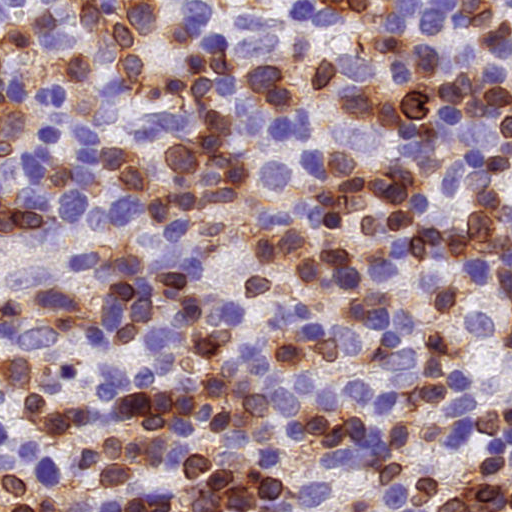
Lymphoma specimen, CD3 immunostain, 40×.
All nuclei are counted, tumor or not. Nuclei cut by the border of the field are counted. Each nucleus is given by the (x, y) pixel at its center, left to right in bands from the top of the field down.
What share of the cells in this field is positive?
52%: 129 of 246.
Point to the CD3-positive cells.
(18, 37); (45, 23); (89, 16); (122, 35); (141, 18); (185, 31); (195, 62); (220, 62); (357, 4); (386, 45)
(470, 5); (481, 17); (493, 36); (12, 125); (78, 69); (131, 67); (153, 93); (175, 86); (201, 86); (217, 123)
(262, 77); (278, 96); (323, 74); (356, 104); (389, 117); (414, 105); (425, 64); (450, 93); (463, 83); (475, 107)
(498, 96); (506, 126); (5, 149); (60, 175); (111, 157); (132, 178); (181, 160); (210, 178); (211, 146); (222, 161)
(235, 174); (340, 163); (351, 185); (377, 185); (400, 176); (426, 131); (497, 163); (506, 147); (5, 219); (26, 219)
(157, 210); (185, 200); (214, 228); (217, 196); (264, 251); (291, 240); (327, 197); (332, 220); (369, 225); (395, 193)
(400, 219); (416, 247); (431, 235); (457, 246); (480, 227); (487, 198); (9, 308); (57, 300); (121, 290); (127, 263)
(141, 311); (170, 293); (171, 279); (189, 306); (256, 285); (307, 270); (335, 256); (347, 276); (355, 312); (445, 299)
(505, 280); (19, 372); (64, 322); (127, 333); (229, 368); (286, 352); (326, 348); (379, 355); (433, 367); (436, 344)
(34, 403); (53, 423); (75, 413); (111, 447); (135, 404); (153, 421); (163, 401); (185, 404); (216, 388); (219, 422)
(238, 420); (241, 388); (256, 404); (316, 425); (333, 437); (354, 427); (398, 436); (432, 392); (488, 423); (508, 414)
(13, 485); (22, 508); (46, 506); (88, 458); (114, 474); (131, 450); (135, 506); (155, 451); (162, 508); (195, 465)
(221, 478); (238, 502); (269, 487); (388, 472); (426, 485); (452, 505); (487, 492); (491, 465); (498, 503)
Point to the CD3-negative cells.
(47, 40); (104, 51); (107, 6); (198, 11); (213, 42); (255, 22); (255, 45); (301, 10); (326, 17); (395, 24)
(407, 7); (431, 22); (444, 4); (459, 20); (502, 49); (15, 90); (42, 96); (57, 95); (106, 113); (113, 88)
(168, 120); (225, 84); (244, 103); (256, 120); (281, 127); (302, 124); (354, 67); (399, 71); (449, 115); (494, 73)
(8, 175); (32, 168); (41, 152); (49, 133); (82, 175); (85, 134); (87, 156); (275, 175); (313, 163); (356, 136)
(406, 130); (418, 150); (452, 178); (474, 157); (476, 179); (31, 199); (72, 205); (96, 219); (125, 209); (176, 229)
(264, 222); (281, 218); (301, 209); (315, 216); (398, 248); (418, 203); (26, 277); (84, 260); (104, 273); (110, 314)
(143, 288); (191, 268); (231, 314); (301, 310); (377, 319); (382, 270); (477, 269); (507, 258); (8, 331); (37, 338)
(67, 370); (94, 335); (114, 376); (144, 378); (160, 339); (165, 364); (179, 320); (206, 345); (253, 358); (304, 383)
(313, 331); (345, 339); (389, 339); (400, 359); (403, 322); (403, 379); (457, 380); (479, 324); (1, 396); (2, 433)
(50, 384); (105, 392); (181, 426); (204, 412); (236, 439); (285, 401); (294, 429); (327, 399); (359, 391); (371, 436)
(384, 402); (459, 405); (460, 433); (496, 447); (508, 435); (6, 460); (29, 450); (46, 471); (80, 507); (110, 506)
(157, 495); (175, 455); (228, 459); (268, 457); (314, 493); (336, 457); (395, 494)